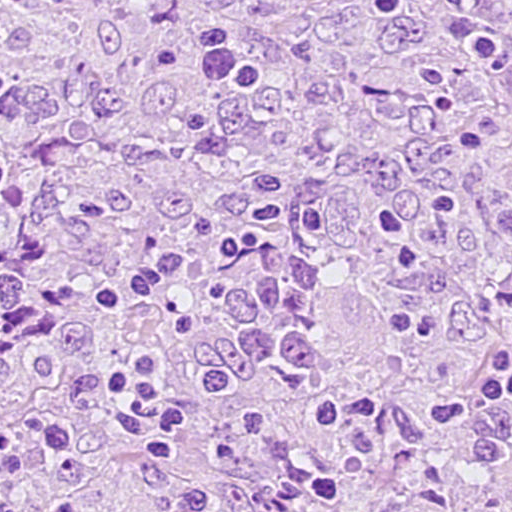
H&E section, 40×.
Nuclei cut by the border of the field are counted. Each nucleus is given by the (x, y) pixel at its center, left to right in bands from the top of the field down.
The field holds 130 nuclei.
Nuclei:
(18, 38); (108, 37); (166, 14); (166, 57); (212, 37); (217, 63); (301, 49); (327, 27); (385, 4); (399, 32)
(454, 1); (459, 29); (484, 47); (9, 103); (33, 94); (41, 111); (75, 89); (105, 102); (157, 99); (195, 121)
(233, 114); (246, 75); (268, 98); (420, 118); (430, 75); (443, 102); (487, 126); (49, 149); (78, 128); (138, 154)
(176, 152); (212, 144); (266, 181); (345, 163); (380, 172); (416, 153); (440, 152); (444, 177); (469, 139); (469, 181)
(13, 194); (30, 245); (31, 255); (43, 206); (91, 209); (117, 200); (149, 243); (172, 203); (202, 226); (229, 247)
(235, 202); (248, 239); (267, 211); (310, 219); (340, 218); (388, 221); (405, 255); (406, 203); (442, 202); (466, 239)
(505, 219); (8, 290); (19, 314); (50, 297); (64, 290); (107, 297); (139, 285); (150, 275); (168, 263); (170, 305)
(216, 289); (241, 305); (267, 290); (269, 256); (290, 304); (301, 272); (436, 281); (504, 297); (4, 346); (6, 327)
(41, 324); (42, 365); (71, 336); (84, 383); (117, 381); (143, 364); (183, 323); (207, 355); (214, 380); (234, 358)
(255, 342); (294, 379); (296, 349); (399, 320); (425, 324); (466, 321); (501, 359); (509, 383); (2, 442); (34, 423)
(55, 436); (128, 422); (144, 388); (170, 418); (252, 421); (326, 412); (361, 406); (362, 442); (379, 421); (404, 425)
(446, 411); (482, 428); (491, 388); (499, 421); (11, 464); (64, 507); (69, 471); (153, 475); (158, 448); (195, 498)
(223, 450); (235, 497); (279, 449); (286, 490); (296, 472); (323, 486); (352, 463); (431, 472); (432, 496); (484, 449)